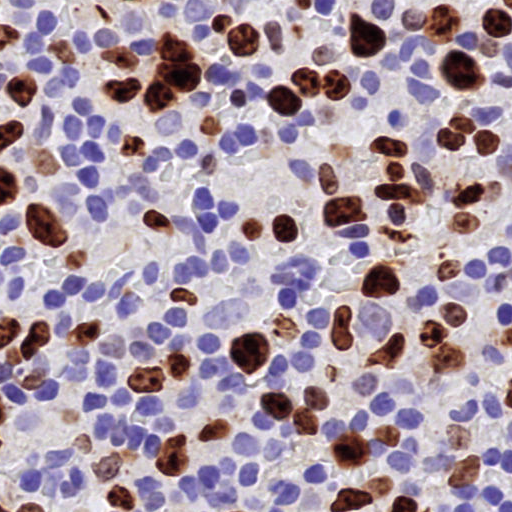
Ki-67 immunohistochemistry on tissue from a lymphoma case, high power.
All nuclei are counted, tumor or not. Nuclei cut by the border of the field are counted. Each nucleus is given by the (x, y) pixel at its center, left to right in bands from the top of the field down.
34% of the counted nuclei are positive (89 positive).
Positive:
(7, 35); (61, 50); (102, 12); (120, 57); (174, 48); (220, 22); (243, 39); (273, 34); (302, 3); (322, 55)
(365, 37); (413, 18); (441, 23); (488, 45); (495, 22); (508, 3); (21, 88); (122, 88); (157, 96); (178, 75)
(209, 125); (283, 99); (306, 81); (326, 114); (335, 85); (459, 69); (461, 122); (6, 186); (9, 133); (44, 161)
(132, 145); (206, 161); (266, 137); (327, 178); (340, 150); (387, 146); (392, 191); (394, 170); (421, 174); (449, 138)
(485, 141); (492, 190); (43, 225); (154, 219); (251, 228); (284, 228); (343, 210); (395, 233); (396, 213); (416, 196)
(464, 221); (468, 194); (76, 259); (182, 295); (379, 281); (448, 269); (453, 314); (8, 330); (29, 342); (33, 380)
(83, 333); (146, 379); (178, 364); (249, 351); (285, 327); (341, 327); (387, 351); (432, 333); (448, 358); (507, 336)
(1, 413); (82, 443); (215, 429); (276, 404); (304, 420); (315, 397); (344, 443); (386, 433); (457, 435); (508, 397)
(30, 507); (106, 467); (119, 497); (128, 455); (173, 455); (350, 498); (379, 485); (403, 504); (464, 471)